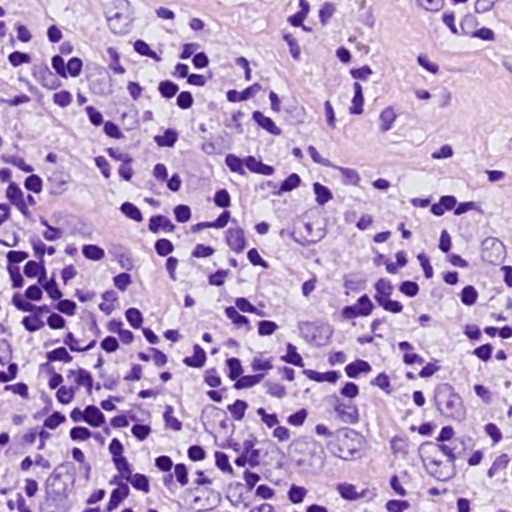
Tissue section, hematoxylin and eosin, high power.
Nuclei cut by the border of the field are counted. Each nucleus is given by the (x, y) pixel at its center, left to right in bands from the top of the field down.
Nuclei:
(1, 11) (2, 28) (17, 58) (22, 33) (53, 33) (114, 61) (118, 16) (143, 48) (164, 12) (189, 49)
(196, 24) (199, 61) (292, 45) (299, 13) (326, 12) (343, 54) (431, 3) (449, 20) (458, 1) (468, 22)
(484, 4) (485, 33) (16, 99) (45, 76) (58, 65) (63, 98) (73, 66) (94, 114) (97, 80) (124, 111)
(134, 89) (167, 88) (181, 70) (183, 100) (195, 79) (236, 120) (243, 92) (244, 67) (265, 122) (275, 102)
(329, 113) (356, 99) (361, 72) (386, 117) (422, 93) (427, 64) (5, 172) (16, 161) (33, 182) (50, 157)
(103, 164) (111, 130) (118, 154) (125, 170) (160, 171) (166, 138) (174, 182) (219, 142) (234, 163) (258, 166)
(289, 182) (296, 152) (317, 157) (349, 176) (381, 183) (442, 151) (494, 175) (3, 211) (16, 197) (17, 255)
(38, 246) (50, 250) (51, 230) (71, 249) (92, 251) (130, 210) (159, 223) (162, 247) (181, 212) (202, 251)
(213, 221) (221, 197) (235, 238) (262, 227) (309, 226) (321, 193) (362, 221) (383, 236) (403, 230) (419, 202)
(436, 209) (444, 241) (447, 201) (463, 207) (492, 250) (15, 275) (21, 303) (30, 268) (33, 293) (35, 319)
(41, 272) (52, 288) (65, 306) (68, 272) (84, 294) (106, 306) (109, 296) (121, 280) (125, 261) (133, 316)
(171, 266) (188, 301) (218, 276) (234, 316) (244, 305) (255, 257) (308, 285) (349, 312) (354, 281) (363, 305)
(379, 258) (383, 286) (392, 267) (392, 305) (401, 257) (408, 287) (424, 317) (425, 264) (451, 276) (457, 261)
(468, 295) (507, 273) (4, 378) (5, 351) (45, 370) (54, 380) (56, 322) (58, 354) (77, 343) (82, 378)
(89, 321) (99, 361) (108, 344) (111, 381) (114, 325) (125, 336) (134, 373) (143, 355) (149, 334) (158, 357)
(165, 376) (170, 334) (195, 357) (206, 336) (211, 377) (234, 367) (248, 380) (262, 363) (266, 328) (288, 372)
(292, 356) (315, 331) (322, 375) (336, 356) (356, 367) (365, 338) (382, 381) (404, 345) (409, 358) (428, 369)
(472, 331) (483, 350) (490, 331) (499, 354) (505, 332) (3, 437) (17, 418) (18, 389) (30, 435) (43, 438)
(46, 400) (54, 419) (64, 394) (75, 414) (79, 433) (92, 415) (106, 405) (116, 446) (119, 420) (140, 430)
(144, 392) (170, 419) (213, 394) (217, 424) (236, 408) (267, 417) (275, 389) (281, 433) (297, 417) (320, 428)
(347, 412) (347, 443) (348, 389) (397, 445) (418, 398) (424, 428) (444, 433) (448, 402) (482, 392) (492, 431)
(10, 504) (22, 503) (25, 463) (30, 487) (41, 461) (60, 481) (77, 455) (91, 509) (96, 496) (117, 496)
(121, 465) (140, 482) (163, 462) (180, 473) (195, 453) (201, 499) (202, 479) (222, 462) (238, 495) (244, 454)
(250, 479) (253, 458) (261, 508) (264, 491) (270, 462) (296, 493) (306, 455) (316, 508) (349, 490) (396, 485)
(396, 505) (436, 460) (463, 505) (475, 458) (498, 463)
The field holds 245 nuclei.